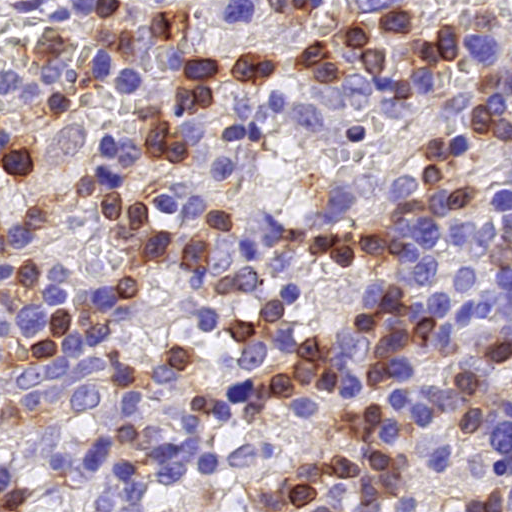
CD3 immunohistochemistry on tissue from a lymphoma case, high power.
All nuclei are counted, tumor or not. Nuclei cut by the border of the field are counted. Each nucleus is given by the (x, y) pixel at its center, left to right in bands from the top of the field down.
42% of the counted nuclei are positive (68 positive).
Positive:
(48, 45), (105, 37), (106, 7), (125, 43), (160, 27), (310, 56), (355, 38), (373, 61), (396, 21), (446, 42)
(57, 103), (186, 100), (200, 69), (203, 96), (243, 67), (262, 71), (325, 71), (402, 90), (481, 119), (17, 161)
(84, 185), (157, 139), (178, 151), (432, 174), (437, 149), (502, 129), (111, 205), (137, 215), (157, 244), (194, 252)
(219, 219), (342, 254), (372, 244), (460, 196), (27, 273), (128, 286), (272, 310), (392, 302), (43, 348), (59, 322)
(97, 333), (119, 369), (179, 356), (240, 330), (304, 372), (308, 349), (326, 381), (364, 323), (376, 374), (390, 343)
(422, 330), (467, 381), (500, 352), (125, 433), (198, 402), (282, 385), (372, 413), (471, 419), (14, 498), (272, 499)
(302, 494), (308, 471), (344, 466), (366, 491), (378, 459), (389, 483), (475, 506), (494, 501)